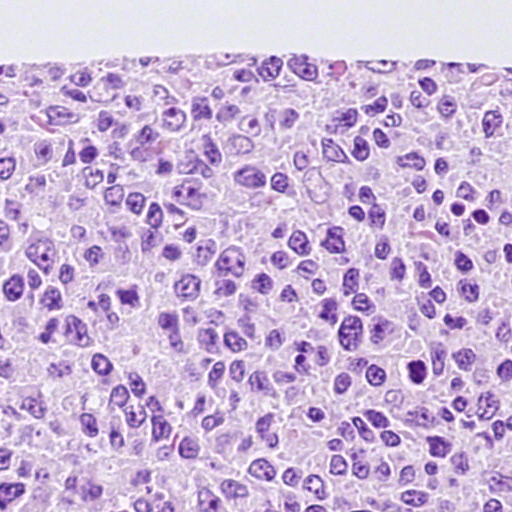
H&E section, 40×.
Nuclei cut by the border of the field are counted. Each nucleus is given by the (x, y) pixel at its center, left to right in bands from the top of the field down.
Nuclei:
(144, 60); (227, 57); (423, 63); (1, 127); (3, 98); (7, 70); (62, 116); (72, 94); (80, 77); (104, 120)
(114, 81); (131, 101); (163, 94); (173, 118); (200, 108); (217, 93); (226, 113); (242, 74); (249, 124); (269, 67)
(288, 117); (302, 67); (337, 69); (342, 120); (375, 106); (380, 65); (392, 119); (396, 99); (419, 99); (427, 85)
(446, 105); (451, 71); (474, 65); (490, 122); (507, 69); (6, 167); (35, 183); (42, 150); (68, 155); (88, 153)
(92, 177); (112, 172); (145, 153); (146, 134); (163, 167); (192, 165); (209, 150); (239, 144); (249, 176); (279, 181)
(300, 159); (315, 185); (333, 151); (349, 190); (360, 148); (379, 138); (410, 160); (418, 183); (441, 166); (3, 231)
(16, 213); (41, 254); (76, 201); (78, 232); (93, 255); (113, 194); (119, 233); (135, 201); (151, 239); (154, 215)
(171, 251); (189, 193); (190, 233); (202, 251); (280, 230); (299, 242); (334, 240); (356, 212); (366, 195); (376, 216)
(382, 250); (419, 212); (437, 196); (442, 228); (457, 207); (466, 192); (467, 226); (480, 216); (492, 199); (505, 217)
(507, 252); (14, 286); (33, 279); (51, 298); (65, 273); (104, 301); (112, 317); (127, 297); (187, 287); (190, 315)
(214, 316); (224, 287); (230, 260); (262, 282); (278, 259); (289, 294); (307, 268); (318, 287); (329, 310); (350, 281)
(362, 303); (396, 268); (421, 274); (425, 305); (437, 294); (462, 261); (467, 289); (484, 316); (489, 256); (49, 330)
(61, 368); (76, 331); (100, 363); (171, 327); (208, 341); (216, 372); (235, 340); (237, 370); (261, 383); (275, 338)
(283, 376); (302, 357); (321, 355); (341, 382); (350, 332); (357, 363); (374, 375); (379, 327); (416, 370); (437, 355)
(453, 321); (456, 383); (463, 358); (504, 331); (504, 370); (35, 405); (88, 424); (116, 439); (118, 396); (134, 414)
(136, 384); (153, 404); (160, 428); (198, 405); (212, 421); (233, 398); (266, 430); (315, 413); (335, 443); (345, 431)
(362, 428); (376, 418); (389, 438); (420, 417); (438, 445); (445, 414); (460, 403); (487, 405); (498, 429); (509, 421)
(4, 457); (9, 492); (70, 482); (91, 491); (142, 476); (143, 505); (188, 448); (209, 501); (233, 488); (261, 469)
(291, 475); (314, 485); (315, 508); (337, 465); (361, 468); (382, 472); (406, 474); (414, 496); (430, 468); (459, 462)
(492, 506); (497, 480)
The field holds 192 nuclei.